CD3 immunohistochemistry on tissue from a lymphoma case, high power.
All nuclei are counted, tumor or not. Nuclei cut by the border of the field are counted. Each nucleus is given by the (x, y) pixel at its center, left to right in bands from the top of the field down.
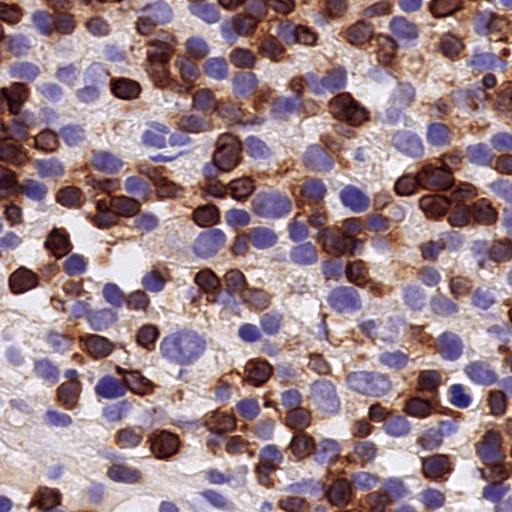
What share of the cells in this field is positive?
47%: 100 of 211.
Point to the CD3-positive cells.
(1, 32); (10, 12); (60, 4); (64, 22); (98, 26); (144, 26); (158, 51); (231, 3); (242, 57); (244, 23)
(256, 7); (271, 47); (282, 5); (286, 31); (306, 35); (335, 7); (358, 32); (376, 9); (382, 49); (444, 7)
(451, 45); (1, 104); (15, 95); (124, 87); (161, 77); (187, 69); (194, 123); (203, 99); (229, 110); (262, 98)
(298, 85); (310, 107); (342, 105); (358, 117); (489, 80); (504, 101); (6, 177); (8, 151); (45, 140); (160, 180)
(215, 188); (227, 151); (242, 186); (330, 143); (343, 131); (405, 185); (435, 177); (453, 159); (463, 191); (504, 163)
(13, 214); (58, 242); (70, 196); (104, 217); (125, 205); (206, 215); (240, 244); (318, 218); (331, 240); (352, 227)
(356, 247); (377, 222); (430, 249); (434, 205); (459, 215); (484, 211); (501, 249); (22, 279); (71, 288); (137, 300)
(206, 280); (234, 280); (357, 272); (461, 285); (97, 345); (135, 380); (146, 334); (257, 370); (319, 364); (429, 379)
(68, 393); (129, 436); (165, 443); (219, 421); (236, 444); (298, 418); (300, 444); (362, 428); (377, 412); (417, 407)
(490, 446); (495, 401); (44, 497); (123, 472); (265, 473); (292, 503); (340, 492); (377, 501); (436, 464); (495, 472)
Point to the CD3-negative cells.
(17, 44); (42, 21); (113, 52); (157, 11); (196, 47); (205, 11); (227, 32); (403, 27); (409, 4); (485, 21)
(485, 60); (506, 2); (23, 70); (28, 117); (46, 114); (52, 92); (67, 75); (87, 94); (95, 75); (157, 125)
(215, 67); (244, 83); (283, 106); (314, 82); (334, 79); (392, 114); (405, 92); (16, 128); (34, 189); (48, 166)
(72, 133); (107, 161); (136, 186); (153, 139); (178, 138); (209, 170); (256, 147); (314, 190); (317, 159); (408, 143)
(438, 133); (479, 152); (502, 140); (502, 188); (9, 240); (147, 221); (209, 243); (237, 217); (262, 237); (271, 203)
(298, 230); (304, 253); (354, 198); (452, 239); (477, 248); (74, 265); (79, 309); (101, 319); (112, 294); (152, 280)
(225, 297); (257, 298); (331, 268); (344, 299); (414, 296); (429, 275); (443, 304); (483, 298); (14, 354); (46, 369)
(58, 341); (70, 372); (183, 346); (248, 331); (269, 323); (285, 371); (369, 382); (394, 359); (450, 344); (480, 372)
(507, 383); (21, 405); (57, 417); (109, 387); (117, 409); (223, 393); (248, 407); (264, 428); (290, 397); (325, 395)
(397, 426); (431, 438); (448, 427); (459, 395); (4, 503); (56, 471); (95, 492); (111, 453); (167, 506); (213, 497)
(216, 476); (272, 453); (306, 486); (326, 449); (363, 480); (365, 448); (395, 486); (404, 508); (432, 497); (495, 492)
(504, 506)